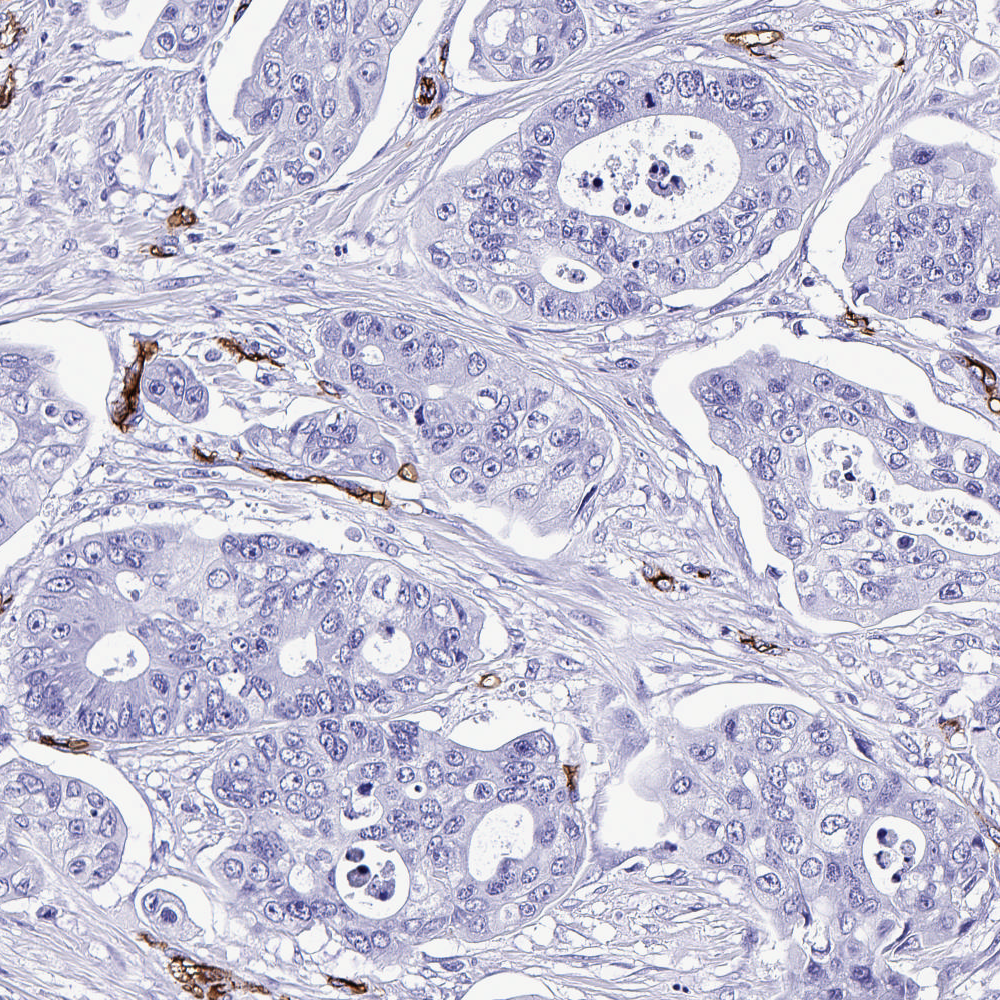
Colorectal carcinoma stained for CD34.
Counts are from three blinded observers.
The field holds about 23 CD34-positive vessels, or roughly 90 per mm². The observers' counts ran from 21 to 24.